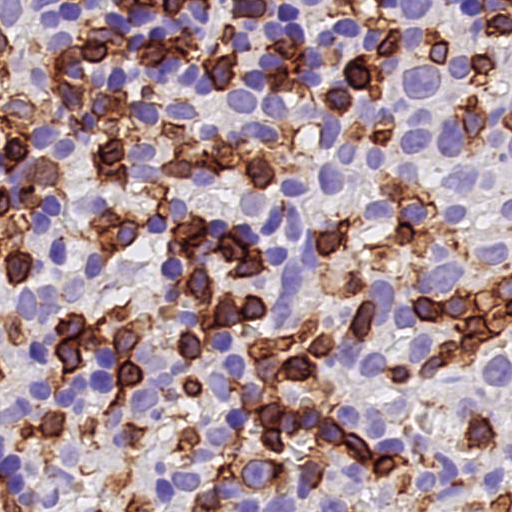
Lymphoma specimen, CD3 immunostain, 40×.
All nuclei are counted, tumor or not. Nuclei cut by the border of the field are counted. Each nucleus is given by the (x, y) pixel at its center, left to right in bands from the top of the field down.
Positive:
(2, 41); (68, 57); (94, 52); (104, 34); (125, 2); (145, 1); (150, 52); (173, 5); (227, 33); (248, 7)
(284, 48); (388, 41); (438, 51); (481, 63); (502, 23); (68, 95); (100, 103); (221, 73); (338, 97); (356, 75)
(472, 122); (508, 121); (14, 149); (19, 169); (43, 172); (111, 150); (156, 189); (173, 130); (177, 168); (225, 155)
(259, 172); (355, 132); (383, 129); (2, 203); (14, 196); (29, 198); (126, 233); (188, 229); (231, 248); (329, 242)
(344, 226); (405, 233); (17, 266); (197, 282); (225, 313); (249, 267); (252, 308); (353, 285); (362, 319); (427, 308)
(455, 305); (483, 299); (495, 318); (505, 287); (508, 307); (13, 328); (69, 353); (72, 324); (126, 341); (128, 373)
(190, 345); (261, 348); (266, 368); (283, 342); (295, 367); (305, 330); (321, 344); (399, 373); (430, 366); (447, 346)
(469, 343); (473, 325); (52, 422); (192, 387); (250, 393); (269, 414); (272, 439); (287, 422); (309, 418); (329, 430)
(356, 445); (479, 433); (206, 500); (257, 472); (305, 479); (382, 465); (502, 503)
37% of the counted nuclei are positive (87 positive).